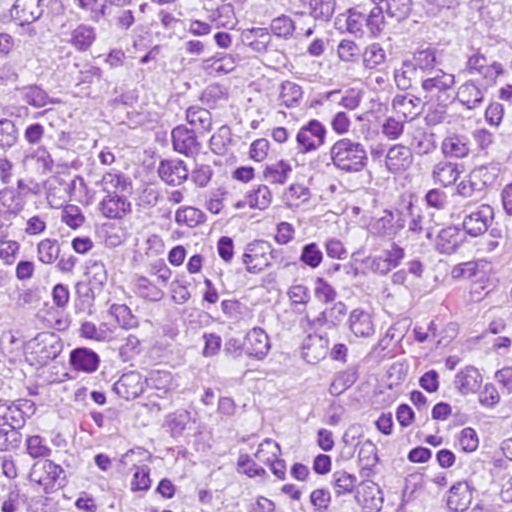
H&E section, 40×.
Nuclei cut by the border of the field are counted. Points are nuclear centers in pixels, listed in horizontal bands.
The field holds 185 nuclei.
Nuclei:
(5, 43); (25, 11); (83, 36); (87, 3); (114, 57); (120, 1); (126, 18); (141, 37); (149, 54); (162, 1)
(167, 19); (194, 46); (199, 28); (221, 63); (222, 39); (224, 16); (256, 38); (282, 26); (316, 46); (321, 8)
(348, 50); (349, 20); (373, 55); (375, 20); (376, 1); (398, 8); (426, 58); (36, 95); (199, 118); (214, 94)
(290, 94); (341, 123); (352, 97); (401, 79); (407, 107); (436, 113); (438, 81); (469, 94); (494, 112); (505, 92)
(5, 169); (7, 133); (34, 132); (43, 158); (56, 191); (81, 191); (106, 156); (116, 180); (172, 171); (184, 140)
(202, 174); (220, 140); (244, 173); (259, 149); (277, 172); (279, 134); (311, 134); (348, 154); (392, 128); (398, 157)
(423, 140); (445, 172); (454, 146); (465, 187); (482, 136); (483, 175); (8, 202); (9, 250); (35, 225); (48, 250)
(71, 216); (82, 243); (113, 234); (114, 206); (147, 195); (154, 245); (175, 196); (176, 255); (189, 216); (215, 198)
(225, 248); (260, 198); (284, 232); (294, 195); (311, 254); (334, 248); (384, 220); (409, 203); (416, 223); (435, 197)
(465, 229); (507, 198); (24, 269); (54, 317); (60, 294); (66, 264); (83, 297); (95, 276); (123, 315); (148, 289)
(161, 270); (179, 292); (194, 263); (197, 318); (210, 291); (235, 308); (257, 256); (298, 293); (324, 290); (332, 315)
(387, 259); (416, 266); (473, 270); (482, 288); (11, 341); (42, 348); (84, 359); (87, 329); (129, 348); (158, 378)
(211, 343); (233, 347); (256, 342); (315, 346); (339, 352); (344, 381); (361, 323); (394, 336); (395, 374); (429, 380)
(445, 335); (452, 361); (468, 378); (497, 324); (501, 343); (504, 378); (13, 438); (14, 419); (25, 406); (36, 446)
(87, 427); (96, 417); (97, 396); (130, 385); (176, 421); (202, 436); (207, 396); (226, 405); (325, 438); (333, 413)
(351, 440); (384, 422); (404, 414); (418, 398); (433, 439); (441, 410); (468, 439); (489, 394); (9, 468); (10, 504)
(48, 475); (86, 503); (102, 461); (135, 456); (142, 479); (165, 488); (249, 466); (264, 502); (267, 450); (279, 469)
(292, 490); (300, 471); (319, 497); (322, 463); (343, 482); (366, 472); (368, 454); (369, 496); (411, 486); (420, 454)
(441, 478); (445, 457); (459, 496); (506, 491); (507, 448)